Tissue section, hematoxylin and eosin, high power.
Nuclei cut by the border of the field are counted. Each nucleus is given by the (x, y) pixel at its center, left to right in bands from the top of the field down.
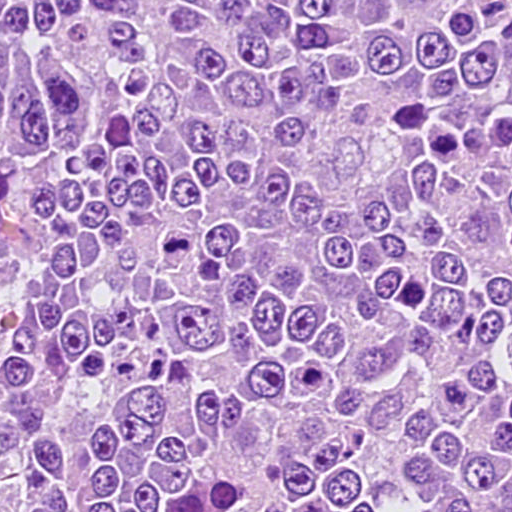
The field holds 150 nuclei.
Nuclei:
(16, 18) (43, 16) (67, 5) (77, 32) (104, 3) (121, 32) (132, 52) (185, 19) (208, 63) (231, 12)
(252, 49) (279, 17) (312, 35) (314, 7) (383, 55) (431, 50) (459, 23) (480, 63) (491, 8) (507, 30)
(18, 101) (34, 124) (61, 95) (135, 81) (146, 121) (163, 100) (242, 89) (289, 90) (316, 72) (328, 96)
(342, 66) (358, 113) (409, 116) (444, 82) (457, 109) (3, 186) (66, 134) (95, 156) (117, 130) (118, 191)
(126, 165) (155, 174) (185, 191) (201, 137) (204, 171) (237, 171) (274, 188) (290, 130) (346, 156) (399, 190)
(411, 146) (424, 178) (444, 143) (449, 183) (473, 139) (501, 131) (8, 227) (43, 201) (60, 226) (71, 195)
(86, 247) (92, 214) (111, 233) (138, 193) (142, 218) (175, 243) (218, 240) (305, 209) (334, 221) (338, 251)
(376, 215) (392, 244) (426, 230) (476, 226) (9, 319) (30, 316) (32, 288) (48, 313) (49, 283) (64, 262)
(68, 296) (122, 319) (127, 258) (208, 269) (241, 290) (267, 314) (288, 280) (366, 303) (368, 258) (388, 285)
(411, 293) (444, 310) (450, 267) (499, 289) (14, 369) (23, 341) (54, 354) (74, 338) (92, 364) (103, 331)
(124, 368) (149, 325) (154, 368) (177, 370) (197, 326) (239, 336) (266, 379) (301, 322) (311, 377) (329, 340)
(369, 362) (418, 340) (465, 330) (482, 374) (489, 326) (7, 440) (28, 417) (103, 442) (135, 429) (147, 403)
(197, 447) (207, 407) (229, 411) (312, 430) (347, 401) (352, 441) (385, 410) (418, 424) (445, 446) (455, 394)
(503, 436) (34, 476) (48, 454) (55, 499) (101, 507) (104, 480) (146, 498) (169, 476) (171, 449) (186, 505)
(222, 495) (271, 470) (298, 478) (314, 506) (326, 457) (342, 487) (362, 507) (417, 468) (458, 506) (479, 471)